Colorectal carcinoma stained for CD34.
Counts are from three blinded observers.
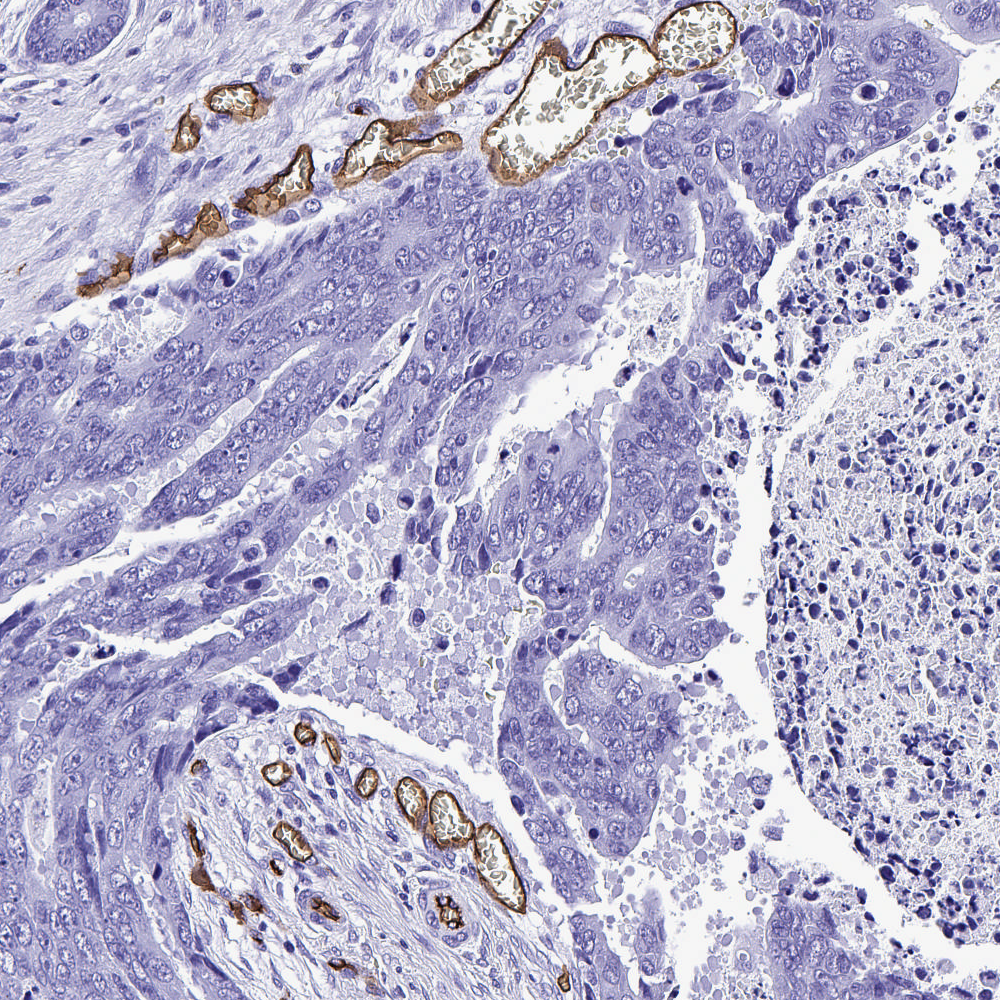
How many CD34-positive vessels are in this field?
About 26 (median of the three counts; range 18 to 26).
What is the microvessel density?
About 100 per mm².